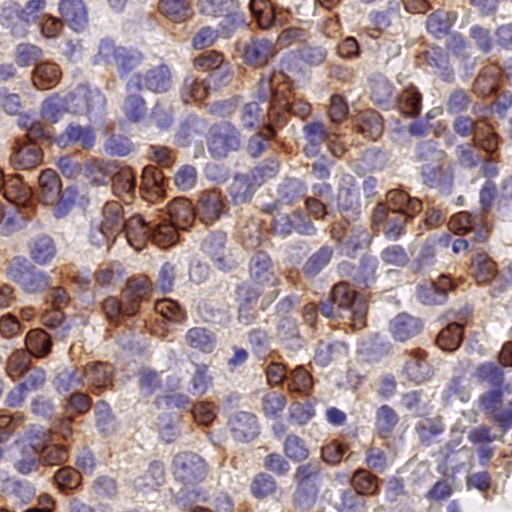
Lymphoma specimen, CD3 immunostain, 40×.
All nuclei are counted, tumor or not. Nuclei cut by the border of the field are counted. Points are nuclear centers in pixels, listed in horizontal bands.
Positive:
(50, 25) (175, 10) (208, 60) (262, 12) (291, 37) (329, 3) (331, 26) (348, 47) (416, 6) (46, 74)
(198, 90) (300, 109) (337, 108) (368, 123) (410, 101) (488, 80) (17, 189) (26, 156) (41, 133) (49, 185)
(124, 184) (152, 184) (161, 155) (335, 145) (486, 136) (111, 221) (136, 231) (165, 235) (180, 212) (210, 206)
(253, 233) (315, 208) (338, 231) (378, 217) (403, 202) (435, 217) (460, 222) (6, 295) (28, 312) (52, 318)
(59, 298) (111, 310) (134, 294) (169, 310) (310, 314) (343, 293) (443, 282) (483, 268) (9, 325) (19, 364)
(38, 342) (99, 375) (274, 373) (301, 381) (451, 336) (505, 353) (5, 419) (80, 401) (204, 412) (43, 504)
(53, 454) (67, 478) (334, 450) (364, 481)
32% of the counted nuclei are positive (64 positive).